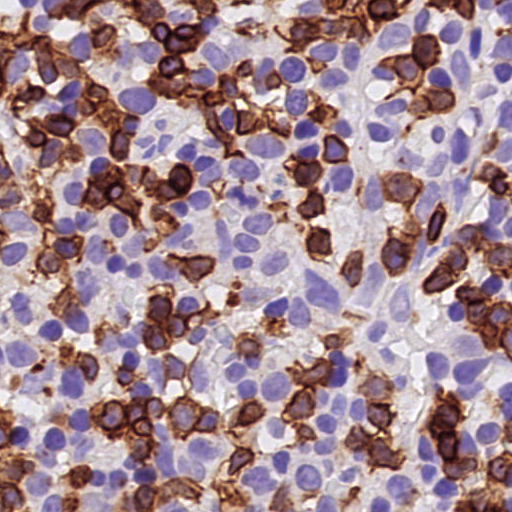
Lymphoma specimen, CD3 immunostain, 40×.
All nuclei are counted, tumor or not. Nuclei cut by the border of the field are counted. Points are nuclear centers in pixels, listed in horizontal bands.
CD3-positive cells: 87 of 245 (36%)
Positive:
(103, 34); (160, 31); (177, 44); (184, 30); (296, 32); (334, 3); (381, 8); (424, 49); (465, 8); (36, 91)
(46, 70); (59, 123); (85, 105); (98, 91); (129, 123); (169, 65); (213, 97); (229, 88); (244, 68); (246, 121)
(272, 80); (404, 67); (418, 105); (439, 99); (4, 172); (36, 137); (50, 151); (114, 191); (119, 146); (166, 190)
(180, 177); (306, 172); (334, 149); (401, 187); (498, 185); (9, 198); (65, 247); (93, 193); (311, 204); (318, 241)
(392, 253); (435, 224); (465, 231); (490, 230); (49, 263); (159, 308); (199, 265); (352, 267); (437, 281); (458, 259)
(469, 293); (477, 311); (500, 256); (500, 315); (89, 365); (123, 376); (154, 337); (174, 366); (177, 325); (248, 346)
(313, 374); (332, 340); (507, 339); (1, 435); (112, 414); (135, 412); (143, 425); (154, 407); (182, 417); (207, 420)
(249, 412); (301, 405); (307, 431); (356, 436); (378, 414); (447, 414); (447, 444); (11, 496); (12, 471); (28, 466)
(69, 503); (79, 475); (144, 497); (238, 458); (383, 454); (459, 467); (498, 468)
Negative:
(21, 62); (27, 2); (41, 23); (50, 3); (79, 46); (148, 51); (179, 16); (208, 23); (214, 54); (310, 7)
(324, 51); (350, 56); (393, 34); (421, 19); (451, 31); (475, 42); (484, 4); (502, 47); (505, 11); (68, 109)
(69, 91); (136, 99); (160, 123); (202, 77); (226, 118); (264, 66); (291, 69); (295, 102); (333, 77); (381, 73)
(390, 107); (438, 78); (459, 68); (502, 71); (505, 114); (90, 140); (97, 165); (144, 140); (148, 151); (163, 141)
(185, 152); (202, 162); (209, 175); (211, 142); (243, 168); (264, 145); (305, 129); (308, 150); (342, 128); (342, 178)
(378, 131); (436, 165); (437, 134); (458, 145); (458, 191); (504, 150); (13, 253); (16, 221); (64, 225); (73, 192)
(85, 220); (94, 249); (118, 223); (133, 245); (178, 208); (179, 234); (199, 200); (223, 239); (242, 197); (246, 242)
(257, 223); (372, 195); (417, 255); (426, 200); (497, 208); (508, 227); (19, 300); (23, 316); (76, 319); (87, 293)
(116, 262); (133, 269); (160, 268); (186, 304); (241, 261); (254, 293); (273, 262); (276, 307); (298, 313); (320, 292)
(374, 276); (399, 302); (455, 311); (491, 284); (0, 356); (20, 354); (51, 330); (71, 381); (126, 340); (129, 359)
(138, 328); (155, 371); (196, 335); (199, 375); (234, 372); (251, 361); (338, 358); (338, 376); (376, 330); (387, 354)
(400, 381); (436, 364); (466, 346); (469, 369); (18, 434); (31, 385); (54, 438); (80, 419); (80, 444); (139, 390)
(161, 431); (247, 388); (274, 426); (275, 386); (322, 396); (325, 445); (326, 422); (338, 403); (357, 409); (376, 385)
(467, 444); (469, 389); (488, 432); (505, 399); (38, 484); (45, 455); (52, 504); (97, 477); (117, 478); (128, 462)
(144, 475); (164, 459); (174, 507); (190, 467); (202, 449); (258, 479); (280, 460); (307, 477); (326, 504); (348, 475)
(357, 455); (379, 504); (398, 487); (425, 449); (427, 472); (445, 488); (508, 503); (509, 477)